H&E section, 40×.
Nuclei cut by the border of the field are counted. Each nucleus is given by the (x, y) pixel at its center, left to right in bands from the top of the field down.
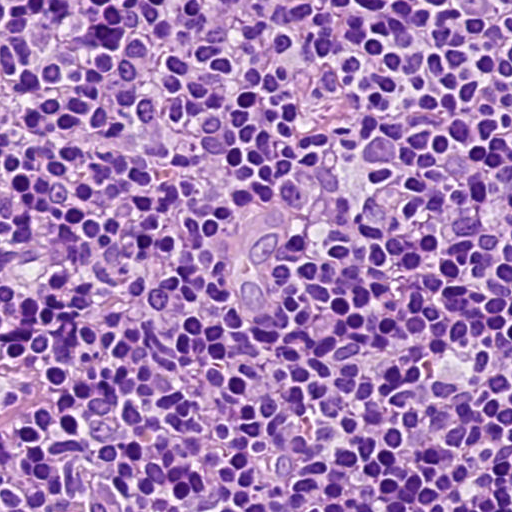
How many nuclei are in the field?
The field holds 401 nuclei.
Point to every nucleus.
(1, 11), (6, 60), (15, 24), (17, 10), (20, 46), (34, 4), (58, 8), (98, 1), (102, 30), (102, 62)
(111, 14), (113, 38), (128, 2), (130, 18), (135, 48), (148, 11), (162, 28), (184, 35), (191, 6), (197, 22)
(206, 51), (215, 35), (246, 47), (253, 29), (279, 15), (281, 42), (300, 10), (321, 18), (321, 46), (324, 31)
(339, 2), (354, 21), (355, 35), (371, 2), (372, 46), (380, 28), (392, 60), (394, 24), (400, 6), (403, 38)
(413, 61), (420, 16), (435, 1), (440, 33), (445, 15), (455, 56), (474, 24), (484, 62), (493, 32), (508, 23)
(509, 54), (29, 80), (31, 118), (49, 106), (51, 72), (65, 121), (76, 105), (89, 92), (92, 76), (97, 118)
(124, 96), (126, 69), (145, 109), (171, 83), (175, 64), (176, 108), (193, 108), (196, 89), (211, 124), (213, 101)
(220, 64), (239, 117), (245, 99), (252, 75), (269, 82), (270, 115), (276, 99), (280, 73), (288, 111), (329, 80)
(347, 80), (351, 64), (367, 125), (374, 97), (383, 81), (416, 81), (424, 120), (427, 101), (434, 64), (448, 79)
(448, 101), (468, 89), (485, 109), (485, 127), (500, 84), (504, 67), (505, 99), (505, 120), (3, 140), (11, 162)
(20, 182), (38, 151), (40, 186), (55, 167), (68, 152), (82, 191), (99, 172), (111, 190), (114, 129), (138, 161)
(139, 176), (179, 160), (186, 187), (210, 143), (229, 136), (234, 156), (244, 172), (247, 132), (254, 157), (261, 190)
(263, 142), (265, 172), (283, 128), (283, 165), (287, 151), (288, 191), (304, 142), (309, 158), (319, 139), (325, 178)
(341, 130), (347, 143), (378, 174), (379, 150), (392, 129), (406, 154), (413, 184), (419, 139), (425, 159), (433, 175)
(440, 143), (458, 129), (476, 153), (478, 190), (493, 159), (496, 143), (505, 173), (4, 227), (5, 205), (21, 226)
(27, 198), (41, 203), (57, 192), (57, 212), (66, 234), (71, 253), (73, 215), (84, 253), (91, 228), (103, 239)
(111, 225), (111, 252), (141, 202), (143, 241), (149, 221), (162, 204), (165, 244), (170, 193), (191, 225), (209, 226)
(222, 212), (241, 196), (262, 247), (294, 243), (336, 235), (337, 251), (342, 203), (360, 253), (370, 231), (377, 254)
(394, 246), (412, 206), (427, 241), (434, 202), (458, 196), (460, 246), (464, 226), (487, 241), (507, 252), (5, 293)
(8, 308), (28, 306), (45, 315), (53, 302), (57, 279), (79, 302), (83, 288), (113, 319), (136, 286), (158, 298)
(169, 283), (186, 271), (188, 292), (197, 282), (205, 258), (216, 292), (217, 267), (231, 318), (251, 295), (279, 317)
(280, 271), (290, 289), (290, 304), (301, 317), (307, 269), (317, 291), (327, 273), (340, 305), (350, 271), (360, 296)
(378, 288), (390, 305), (401, 313), (410, 260), (414, 301), (430, 313), (431, 283), (448, 267), (454, 290), (456, 303)
(461, 257), (472, 312), (475, 257), (477, 270), (477, 297), (496, 305), (497, 287), (505, 271), (509, 309), (15, 349)
(38, 344), (55, 374), (87, 334), (91, 372), (105, 373), (107, 339), (120, 349), (120, 373), (132, 334), (138, 353)
(144, 374), (163, 361), (181, 343), (183, 360), (191, 325), (197, 345), (213, 331), (214, 377), (216, 350), (247, 370)
(264, 333), (279, 373), (286, 352), (298, 374), (299, 337), (318, 366), (323, 346), (339, 327), (344, 383), (345, 351)
(349, 370), (355, 320), (358, 338), (379, 341), (385, 324), (392, 374), (411, 373), (415, 323), (415, 352), (436, 345)
(438, 328), (457, 330), (476, 327), (480, 361), (486, 340), (495, 321), (497, 382), (500, 340), (509, 331), (10, 398)
(28, 434), (42, 418), (63, 447), (65, 401), (68, 423), (82, 390), (98, 406), (100, 430), (107, 391), (127, 385)
(130, 413), (138, 430), (144, 389), (152, 422), (160, 441), (169, 399), (173, 420), (183, 407), (191, 444), (221, 431)
(236, 384), (239, 442), (247, 411), (250, 428), (257, 445), (267, 405), (274, 423), (278, 439), (294, 393), (298, 443)
(300, 408), (316, 390), (324, 433), (348, 424), (362, 391), (366, 447), (372, 415), (384, 389), (391, 436), (400, 397)
(409, 418), (438, 420), (442, 389), (455, 436), (461, 397), (464, 412), (473, 435), (481, 398), (490, 407), (495, 430)
(505, 416), (9, 498), (26, 466), (34, 452), (36, 499), (41, 470), (54, 483), (56, 507), (68, 480), (97, 507)
(107, 452), (120, 485), (124, 468), (134, 449), (145, 485), (154, 472), (158, 503), (167, 457), (174, 474), (180, 488)
(195, 480), (210, 457), (223, 491), (226, 473), (238, 460), (239, 497), (246, 477), (256, 507), (274, 491), (282, 464)
(296, 499), (304, 484), (312, 451), (313, 468), (333, 489), (333, 508), (346, 458), (350, 502), (363, 508), (371, 468)
(385, 457), (388, 485), (395, 472), (395, 506), (405, 495), (413, 482), (427, 495), (428, 472), (430, 456), (437, 509)
(442, 481), (453, 495), (459, 472), (461, 509), (484, 479), (485, 454), (486, 505), (501, 467), (502, 496), (503, 452)
(504, 509)